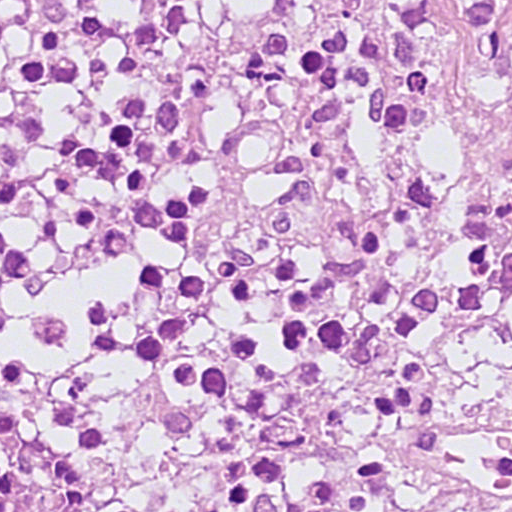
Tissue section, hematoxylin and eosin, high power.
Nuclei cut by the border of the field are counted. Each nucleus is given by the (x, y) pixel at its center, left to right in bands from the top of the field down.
The field holds 122 nuclei.
Nuclei:
(48, 40) (55, 13) (89, 24) (145, 34) (174, 18) (254, 60) (275, 44) (310, 61) (334, 42) (367, 48)
(402, 49) (413, 15) (478, 12) (492, 43) (31, 70) (63, 70) (96, 65) (125, 64) (133, 108) (167, 115)
(197, 87) (271, 76) (324, 111) (328, 76) (357, 75) (375, 104) (394, 114) (415, 81) (6, 154) (30, 129)
(59, 183) (67, 146) (85, 157) (108, 165) (120, 135) (132, 179) (143, 150) (172, 148) (192, 156) (227, 145)
(288, 164) (301, 187) (314, 149) (339, 172) (1, 243) (6, 192) (48, 227) (83, 216) (113, 241) (146, 214)
(175, 208) (175, 231) (196, 195) (281, 222) (345, 229) (369, 242) (399, 214) (419, 193) (474, 228) (476, 254)
(503, 209) (13, 263) (33, 284) (96, 314) (150, 275) (190, 285) (225, 268) (239, 289) (240, 256) (284, 269)
(297, 298) (319, 288) (328, 265) (379, 292) (425, 299) (468, 297) (481, 268) (506, 271) (9, 371) (52, 330)
(103, 341) (147, 347) (170, 327) (182, 372) (212, 380) (243, 346) (260, 369) (292, 333) (308, 372) (330, 333)
(361, 354) (369, 331) (404, 324) (409, 370) (501, 330) (5, 423) (63, 414) (71, 391) (78, 385) (89, 437)
(176, 421) (253, 400) (298, 439) (332, 415) (383, 404) (401, 396) (424, 406) (426, 439) (1, 504) (4, 483)
(60, 468) (70, 476) (73, 496) (233, 468) (237, 494) (263, 504) (265, 468) (322, 491) (356, 502) (369, 468)
(501, 482) (504, 466)